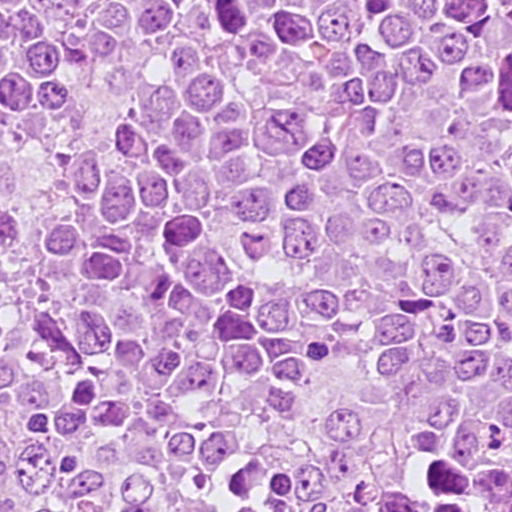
H&E section, 40×.
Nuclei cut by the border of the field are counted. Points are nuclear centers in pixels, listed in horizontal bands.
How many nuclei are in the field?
The field holds 120 nuclei.
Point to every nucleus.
(24, 24), (42, 57), (73, 54), (101, 43), (111, 15), (155, 18), (183, 59), (229, 16), (259, 48), (287, 27)
(318, 50), (332, 24), (366, 56), (376, 5), (394, 30), (423, 7), (452, 47), (464, 9), (476, 26), (15, 91)
(50, 94), (161, 100), (186, 127), (203, 90), (227, 113), (285, 127), (339, 64), (354, 90), (368, 118), (381, 87)
(416, 66), (474, 76), (505, 82), (62, 158), (86, 175), (123, 137), (151, 188), (167, 159), (229, 139), (232, 169)
(319, 153), (358, 165), (414, 158), (443, 160), (469, 189), (494, 191), (7, 229), (60, 239), (113, 242), (116, 202)
(181, 229), (196, 194), (251, 206), (252, 243), (297, 237), (298, 197), (337, 226), (375, 230), (388, 197), (445, 203)
(488, 235), (101, 266), (160, 286), (178, 297), (208, 272), (239, 296), (272, 315), (321, 302), (414, 304), (437, 274)
(467, 299), (506, 301), (4, 374), (54, 338), (94, 333), (128, 351), (165, 361), (198, 374), (233, 326), (246, 358)
(274, 346), (286, 368), (316, 350), (391, 359), (393, 328), (445, 332), (471, 364), (475, 332), (501, 368), (502, 328)
(32, 394), (37, 422), (68, 421), (83, 392), (109, 412), (159, 409), (180, 443), (279, 399), (342, 424), (425, 440)
(443, 414), (463, 445), (493, 435), (35, 469), (67, 463), (83, 483), (135, 489), (198, 479), (213, 448), (238, 483)
(275, 503), (279, 483), (308, 482), (318, 507), (336, 463), (364, 493), (395, 502), (445, 477), (447, 507), (496, 486)